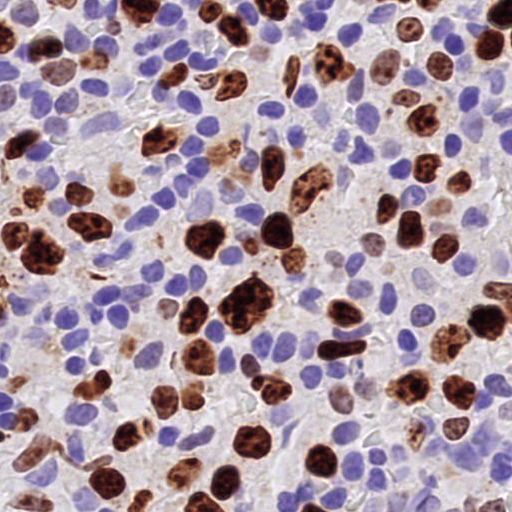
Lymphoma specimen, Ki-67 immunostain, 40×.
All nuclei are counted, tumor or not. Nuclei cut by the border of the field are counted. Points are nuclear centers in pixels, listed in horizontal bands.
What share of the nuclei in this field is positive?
40% (87 positive).
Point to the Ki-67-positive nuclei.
(5, 38) (62, 2) (93, 60) (113, 27) (140, 10) (209, 10) (233, 29) (258, 52) (273, 8) (332, 63)
(409, 29) (428, 3) (489, 44) (501, 13) (6, 96) (58, 71) (174, 75) (206, 79) (231, 85) (291, 74)
(355, 87) (385, 67) (405, 97) (424, 120) (439, 66) (20, 144) (120, 182) (157, 140) (217, 154) (235, 147)
(249, 162) (272, 166) (308, 188) (426, 167) (459, 182) (14, 234) (33, 197) (40, 253) (77, 194) (90, 226)
(204, 238) (250, 245) (277, 231) (372, 244) (386, 208) (410, 229) (439, 207) (444, 248) (167, 308) (193, 316)
(246, 305) (293, 259) (334, 259) (345, 313) (498, 291) (16, 383) (101, 382) (128, 348) (198, 358) (248, 365)
(339, 349) (448, 342) (487, 322) (27, 418) (84, 390) (125, 437) (147, 426) (165, 401) (192, 396) (252, 442)
(270, 388) (341, 401) (365, 387) (409, 388) (416, 434) (455, 427) (459, 392) (31, 501) (32, 453) (106, 478)
(139, 501) (184, 473) (201, 504) (225, 482) (311, 508) (321, 461) (493, 506)